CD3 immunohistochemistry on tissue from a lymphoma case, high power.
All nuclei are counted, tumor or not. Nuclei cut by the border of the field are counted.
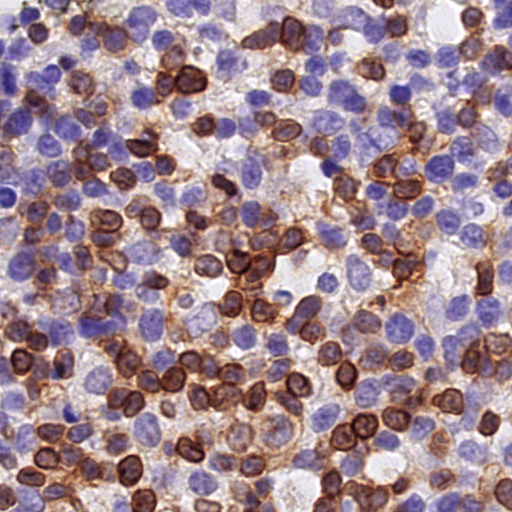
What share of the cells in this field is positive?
About 54%, of roughly 250 counted.